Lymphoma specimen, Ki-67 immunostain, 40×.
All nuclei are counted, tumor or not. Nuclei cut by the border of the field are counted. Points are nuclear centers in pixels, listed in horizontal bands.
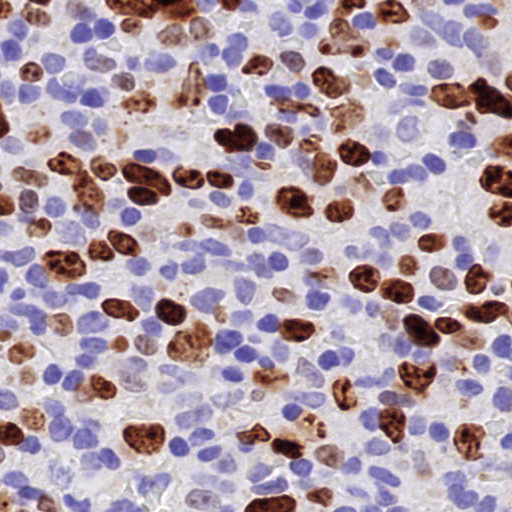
Positive:
(5, 9); (34, 15); (40, 1); (79, 11); (97, 60); (131, 25); (133, 6); (172, 35); (177, 8); (199, 29)
(230, 3); (292, 60); (343, 39); (347, 6); (390, 42); (391, 11); (486, 21); (3, 124); (30, 71); (124, 81)
(140, 101); (191, 87); (257, 65); (295, 106); (330, 82); (346, 115); (363, 80); (450, 94); (490, 98); (508, 80)
(29, 175); (38, 134); (62, 163); (102, 167); (145, 176); (187, 176); (219, 177); (223, 137); (243, 136); (279, 134)
(311, 142); (324, 168); (353, 152); (497, 180); (503, 145); (5, 205); (28, 201); (38, 228); (88, 192); (99, 249)
(123, 243); (142, 195); (183, 229); (211, 221); (246, 215); (293, 201); (338, 210); (394, 198); (431, 241); (501, 212)
(63, 264); (119, 309); (169, 311); (220, 313); (282, 294); (320, 276); (364, 276); (390, 317); (397, 291); (407, 264)
(442, 278); (476, 278); (484, 311); (4, 335); (21, 351); (27, 374); (61, 324); (119, 343); (145, 343); (185, 348)
(201, 333); (270, 378); (296, 329); (417, 374); (420, 329); (448, 324); (469, 339); (10, 434); (32, 418); (144, 436)
(253, 434); (287, 447); (311, 426); (343, 393); (387, 398); (391, 422); (405, 400); (469, 440); (4, 502); (45, 504)
(201, 498); (271, 504); (319, 495); (329, 456)
Ki-67-positive nuclei: 104 (40% of all counted)